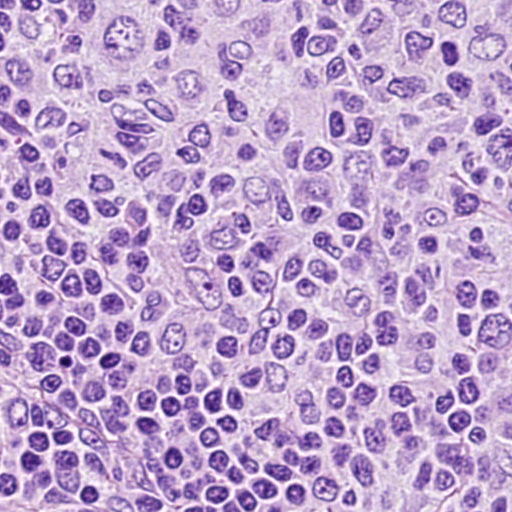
Tissue section, hematoxylin and eosin, high power.
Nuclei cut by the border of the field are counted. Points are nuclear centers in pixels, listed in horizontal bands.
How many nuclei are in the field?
The field holds 276 nuclei.
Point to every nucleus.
(1, 41); (4, 22); (7, 4); (28, 26); (31, 4); (54, 1); (61, 15); (71, 43); (85, 9); (123, 38)
(161, 40); (171, 16); (188, 34); (189, 2); (225, 6); (240, 49); (260, 24); (299, 40); (316, 45); (325, 22)
(329, 2); (353, 5); (354, 51); (371, 20); (416, 41); (449, 53); (452, 13); (487, 46); (4, 93); (12, 125)
(18, 71); (22, 107); (50, 117); (67, 75); (104, 95); (122, 89); (126, 113); (137, 127); (144, 86); (158, 109)
(187, 84); (230, 69); (235, 106); (275, 127); (308, 78); (335, 67); (336, 123); (353, 103); (372, 73); (396, 87)
(409, 119); (414, 84); (442, 98); (457, 81); (487, 122); (488, 98); (501, 80); (22, 188); (29, 152); (43, 185)
(72, 129); (100, 182); (114, 158); (126, 139); (147, 165); (174, 179); (188, 153); (198, 176); (199, 135); (220, 183)
(246, 151); (256, 189); (291, 152); (317, 158); (317, 187); (356, 165); (363, 128); (394, 155); (419, 166); (436, 145)
(456, 189); (467, 162); (478, 174); (498, 182); (501, 147); (11, 206); (11, 230); (39, 216); (56, 245); (77, 210)
(78, 252); (106, 207); (108, 254); (119, 200); (119, 236); (137, 214); (141, 237); (165, 204); (182, 218); (189, 250)
(196, 204); (222, 238); (242, 223); (260, 251); (283, 207); (311, 213); (320, 239); (334, 250); (348, 239); (350, 220)
(359, 195); (363, 243); (387, 230); (391, 215); (399, 248); (405, 228); (427, 244); (434, 216); (466, 203); (476, 234)
(481, 252); (1, 310); (7, 285); (14, 301); (44, 297); (52, 267); (71, 285); (86, 311); (92, 281); (111, 303)
(134, 282); (137, 261); (147, 313); (152, 298); (204, 287); (224, 262); (228, 318); (234, 285); (261, 281); (269, 317)
(292, 269); (295, 318); (305, 287); (316, 267); (351, 295); (361, 305); (383, 318); (388, 282); (414, 290); (424, 274)
(429, 313); (465, 293); (489, 298); (4, 357); (9, 341); (10, 320); (31, 327); (40, 356); (50, 382); (64, 341)
(65, 361); (74, 325); (78, 369); (90, 347); (103, 333); (109, 359); (117, 379); (124, 330); (141, 342); (173, 338)
(183, 362); (199, 380); (216, 368); (227, 346); (242, 325); (251, 377); (258, 341); (275, 376); (283, 346); (316, 328)
(324, 349); (343, 345); (344, 375); (363, 343); (370, 363); (387, 335); (423, 362); (426, 340); (460, 363); (463, 324)
(487, 362); (494, 330); (17, 412); (36, 416); (38, 441); (54, 418); (62, 436); (68, 399); (88, 417); (92, 391)
(93, 441); (111, 422); (119, 405); (146, 399); (147, 424); (154, 442); (164, 384); (170, 405); (174, 428); (182, 385)
(191, 402); (191, 447); (196, 420); (208, 436); (213, 400); (227, 423); (234, 398); (266, 428); (281, 437); (303, 397)
(309, 414); (309, 440); (333, 426); (335, 396); (351, 413); (363, 393); (373, 438); (400, 395); (400, 422); (412, 441)
(444, 402); (459, 419); (467, 390); (476, 435); (482, 413); (506, 404); (507, 430); (7, 484); (30, 460); (44, 478)
(56, 496); (67, 471); (89, 493); (94, 463); (116, 473); (119, 504); (142, 478); (147, 504); (152, 463); (168, 487)
(172, 457); (185, 473); (193, 509); (196, 461); (196, 485); (216, 494); (218, 460); (230, 506); (234, 474); (246, 500)
(248, 463); (264, 488); (277, 472); (290, 457); (295, 493); (310, 464); (325, 488); (340, 452); (349, 497); (362, 469)
(422, 475); (443, 479); (463, 464); (472, 496); (483, 467); (499, 504)